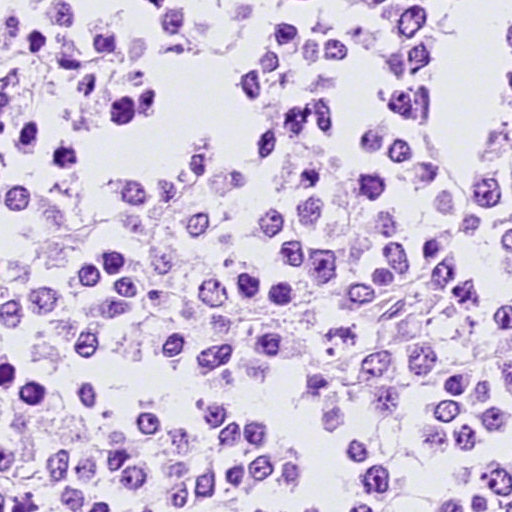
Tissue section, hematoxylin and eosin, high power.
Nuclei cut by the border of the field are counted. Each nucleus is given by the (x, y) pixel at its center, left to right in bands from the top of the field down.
The field holds 120 nuclei.
Nuclei:
(12, 25); (36, 40); (61, 14); (69, 63); (104, 42); (156, 2); (172, 20); (268, 62); (285, 33); (310, 50)
(334, 48); (372, 2); (395, 63); (411, 20); (418, 57); (508, 36); (1, 126); (3, 99); (9, 78); (86, 83)
(122, 109); (146, 99); (250, 83); (296, 118); (322, 116); (400, 102); (422, 101); (509, 77); (28, 132); (64, 156)
(165, 189); (196, 162); (266, 142); (310, 176); (370, 185); (371, 140); (398, 149); (428, 171); (17, 198); (132, 192)
(132, 222); (198, 224); (271, 222); (292, 252); (309, 209); (384, 223); (430, 247); (443, 202); (470, 221); (485, 192)
(506, 239); (10, 312); (41, 299); (88, 275); (113, 261); (113, 307); (125, 286); (153, 294); (161, 263); (212, 292)
(248, 284); (280, 292); (321, 264); (361, 293); (382, 276); (392, 310); (395, 256); (442, 273); (465, 291); (503, 316)
(6, 372); (65, 327); (86, 343); (172, 344); (214, 356); (220, 323); (268, 344); (316, 381); (330, 351); (341, 334)
(377, 362); (422, 360); (507, 371); (32, 392); (87, 394); (116, 437); (147, 422); (179, 439); (214, 415); (230, 433)
(254, 432); (332, 419); (387, 398); (436, 437); (446, 410); (454, 384); (465, 437); (483, 389); (492, 418); (1, 502)
(5, 459); (23, 503); (58, 464); (71, 498); (85, 468); (99, 507); (116, 458); (132, 476); (177, 469); (179, 493)
(205, 483); (234, 474); (260, 467); (290, 471); (357, 450); (361, 508); (375, 479); (451, 506); (478, 503); (497, 480)